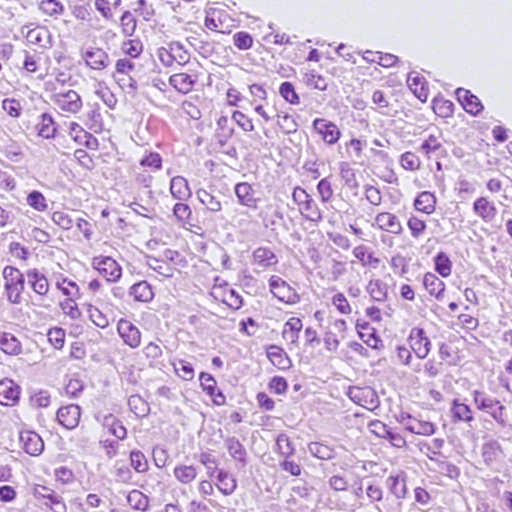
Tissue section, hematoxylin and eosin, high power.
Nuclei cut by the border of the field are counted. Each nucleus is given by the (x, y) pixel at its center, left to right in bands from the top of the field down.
The field holds 133 nuclei.
Nuclei:
(30, 62) (36, 34) (51, 7) (96, 58) (103, 7) (127, 22) (132, 46) (163, 56) (178, 51) (220, 20)
(242, 39) (313, 55) (380, 57) (11, 106) (47, 127) (68, 100) (107, 95) (124, 64) (125, 82) (181, 81)
(191, 109) (233, 96) (242, 120) (257, 90) (286, 122) (288, 91) (312, 77) (379, 99) (417, 85) (442, 106)
(468, 100) (6, 180) (82, 135) (83, 158) (152, 161) (179, 188) (324, 189) (326, 130) (409, 160) (430, 144)
(493, 184) (499, 133) (5, 217) (18, 250) (36, 200) (40, 236) (62, 219) (83, 226) (139, 209) (181, 210)
(193, 229) (208, 199) (245, 193) (264, 255) (305, 203) (365, 255) (373, 195) (388, 221) (415, 224) (425, 202)
(484, 208) (508, 225) (13, 282) (37, 281) (67, 286) (70, 307) (94, 285) (97, 316) (107, 266) (141, 291)
(157, 265) (175, 256) (224, 292) (282, 289) (340, 303) (373, 312) (377, 289) (407, 292) (433, 284) (443, 265)
(470, 295) (9, 343) (56, 336) (77, 349) (128, 332) (152, 350) (183, 368) (216, 361) (247, 325) (277, 356)
(291, 329) (330, 339) (367, 333) (402, 353) (419, 341) (468, 320) (9, 391) (31, 442) (40, 398) (68, 415)
(73, 386) (110, 446) (115, 426) (138, 405) (211, 386) (264, 400) (277, 384) (284, 443) (363, 396) (385, 432)
(415, 425) (461, 410) (489, 405) (5, 472) (6, 493) (50, 497) (63, 474) (93, 499) (137, 500) (138, 460)
(159, 455) (171, 507) (185, 473) (206, 487) (209, 459) (223, 480) (236, 449) (290, 467) (321, 450) (338, 482)
(374, 491) (398, 484) (421, 495)